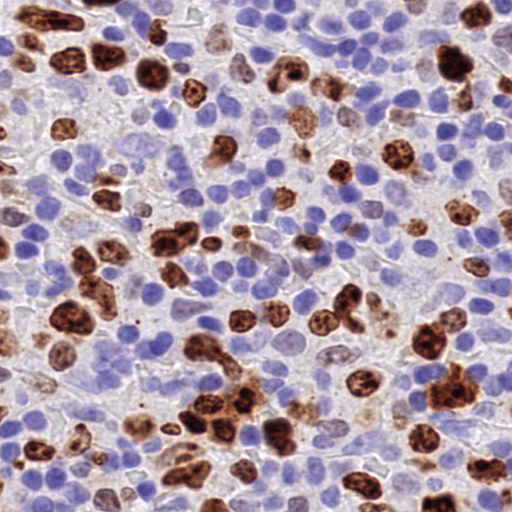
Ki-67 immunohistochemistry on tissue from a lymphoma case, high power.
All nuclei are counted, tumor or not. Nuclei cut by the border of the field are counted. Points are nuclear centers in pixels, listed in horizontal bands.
Positive:
(30, 42), (48, 18), (69, 60), (100, 2), (106, 56), (157, 33), (217, 38), (453, 62), (476, 16), (24, 64)
(153, 73), (181, 68), (193, 92), (240, 68), (286, 72), (302, 121), (330, 87), (345, 115), (402, 117), (464, 98)
(505, 84), (3, 133), (6, 169), (63, 129), (106, 180), (221, 150), (341, 172), (399, 154), (3, 247), (11, 217)
(107, 199), (113, 251), (142, 209), (174, 238), (212, 243), (241, 232), (250, 248), (283, 198), (307, 241), (358, 232)
(416, 226), (461, 212), (506, 221), (71, 317), (82, 261), (99, 294), (173, 274), (241, 319), (277, 312), (347, 299)
(373, 300), (453, 318), (475, 266), (4, 374), (7, 342), (41, 339), (61, 356), (201, 347), (229, 366), (323, 323)
(334, 353), (363, 382), (385, 324), (429, 341), (2, 412), (44, 384), (77, 442), (140, 426), (170, 427), (192, 422)
(208, 403), (222, 429), (243, 400), (279, 435), (302, 411), (423, 438), (451, 392), (38, 451), (98, 456), (106, 500)
(126, 495), (179, 453), (187, 474), (213, 505), (244, 470), (361, 483), (374, 507), (438, 503), (486, 470)
Negative:
(5, 46), (113, 34), (125, 9), (141, 25), (160, 7), (177, 49), (247, 17), (261, 54), (263, 3), (274, 22)
(284, 5), (302, 21), (316, 44), (330, 24), (346, 46), (359, 19), (360, 58), (370, 37), (391, 45), (394, 22)
(416, 6), (433, 36), (450, 12), (502, 5), (503, 37), (5, 78), (18, 106), (119, 84), (140, 114), (162, 117)
(206, 114), (228, 105), (258, 116), (368, 92), (376, 112), (378, 65), (400, 65), (406, 99), (438, 99), (472, 127)
(500, 100), (39, 185), (60, 160), (76, 186), (85, 172), (88, 153), (116, 169), (139, 146), (178, 164), (235, 167)
(240, 189), (255, 176), (266, 137), (274, 167), (365, 174), (394, 191), (428, 160), (446, 130), (446, 152), (463, 169)
(494, 132), (505, 190), (26, 249), (35, 232), (46, 207), (131, 223), (191, 198), (211, 219), (218, 192), (259, 215)
(266, 197), (286, 225), (309, 226), (315, 213), (325, 248), (341, 222), (343, 250), (349, 193), (370, 207), (380, 234)
(390, 218), (394, 250), (424, 247), (463, 238), (480, 199), (486, 236), (3, 295), (32, 287), (53, 268), (58, 287)
(108, 272), (151, 293), (185, 309), (193, 264), (204, 285), (221, 269), (239, 285), (245, 267), (263, 289), (277, 264)
(304, 302), (320, 260), (389, 275), (450, 292), (481, 306), (483, 285), (501, 287), (503, 260), (81, 380), (100, 364)
(107, 348), (108, 378), (124, 365), (128, 333), (143, 351), (160, 342), (208, 321), (210, 382), (238, 343), (269, 383)
(274, 367), (288, 342), (319, 377), (403, 381), (427, 372), (463, 341), (478, 372), (493, 334), (507, 375), (10, 429)
(34, 419), (88, 414), (122, 442), (150, 384), (151, 445), (171, 385), (248, 435), (285, 395), (322, 441), (323, 403)
(332, 427), (364, 442), (398, 413), (417, 399), (453, 423), (483, 409), (493, 385), (10, 451), (32, 477), (41, 503)
(55, 477), (62, 507), (75, 493), (80, 468), (111, 462), (131, 458), (145, 491), (175, 505), (245, 504), (273, 500)
(290, 471), (298, 504), (314, 469), (331, 495), (390, 452), (405, 483), (434, 483), (450, 458), (489, 500), (500, 448)
34% of the counted nuclei are positive (89 of 259).